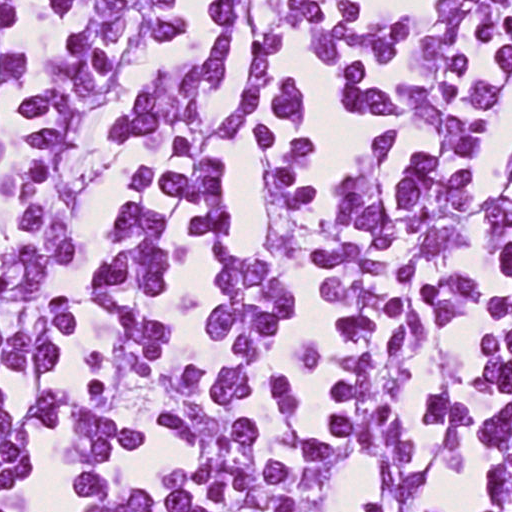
Tissue section, hematoxylin and eosin, high power.
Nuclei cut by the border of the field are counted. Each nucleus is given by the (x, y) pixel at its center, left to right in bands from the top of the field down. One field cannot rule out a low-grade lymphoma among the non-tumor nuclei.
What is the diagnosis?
DLBCL.
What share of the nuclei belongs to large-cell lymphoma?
139 of 144 nuclei (97%) belong to lymphoma cells.
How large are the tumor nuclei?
The typical tumor nucleus covers about 1.6 times the area of a non-tumor nucleus.
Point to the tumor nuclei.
(7, 15) (61, 6) (77, 42) (100, 61) (110, 20) (164, 3) (164, 31) (220, 48) (222, 11) (257, 62)
(271, 43) (295, 4) (312, 12) (325, 46) (348, 9) (383, 49) (398, 31) (430, 46) (484, 11) (501, 2)
(504, 58) (507, 24) (12, 64) (45, 102) (84, 81) (144, 114) (190, 81) (190, 111) (230, 126) (249, 99)
(287, 100) (352, 98) (354, 72) (378, 102) (447, 91) (458, 64) (477, 126) (484, 95) (35, 141) (38, 171)
(52, 135) (120, 130) (141, 178) (179, 186) (180, 147) (211, 190) (212, 165) (263, 136) (283, 177) (300, 147)
(383, 145) (422, 167) (457, 180) (461, 137) (26, 253) (31, 218) (64, 251) (127, 216) (141, 250) (152, 223)
(199, 226) (219, 218) (304, 194) (349, 207) (350, 249) (368, 218) (382, 241) (407, 193) (431, 242) (3, 284)
(105, 301) (116, 270) (126, 318) (156, 273) (223, 268) (255, 273) (275, 315) (326, 258) (333, 290) (393, 307)
(405, 272) (428, 293) (444, 314) (461, 287) (499, 306) (505, 259) (13, 360) (19, 341) (45, 356) (64, 322)
(152, 330) (152, 350) (191, 375) (220, 322) (241, 345) (310, 357) (354, 325) (395, 341) (414, 324) (489, 344)
(492, 369) (505, 378) (508, 340) (21, 434) (47, 408) (131, 440) (169, 420) (188, 435) (223, 443) (230, 385)
(244, 432) (282, 393) (340, 425) (341, 391) (362, 386) (365, 437) (392, 432) (436, 408) (451, 437) (457, 412)
(496, 428) (6, 479) (10, 452) (23, 467) (90, 485) (139, 501) (177, 491) (199, 508) (201, 474) (216, 491)
(242, 487) (275, 472) (285, 504) (315, 449) (373, 507) (386, 474) (403, 450) (411, 484) (497, 485)
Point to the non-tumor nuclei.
(453, 23) (484, 31) (58, 303) (142, 369) (95, 387)